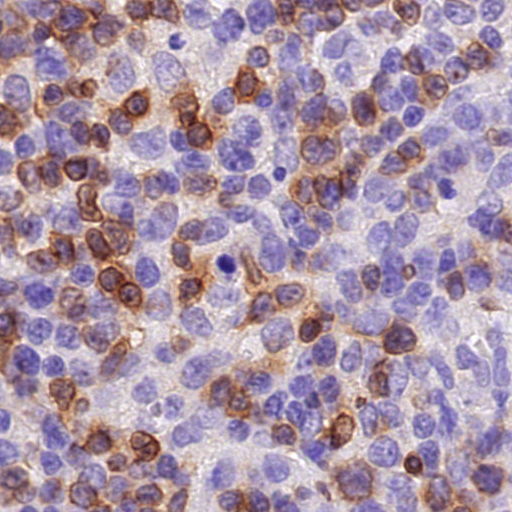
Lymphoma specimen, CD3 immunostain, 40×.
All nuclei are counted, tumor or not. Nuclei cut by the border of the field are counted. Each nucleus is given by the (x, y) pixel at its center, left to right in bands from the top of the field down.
40% of the counted nuclei are positive (95 positive).
Positive:
(40, 32); (49, 8); (70, 17); (74, 42); (86, 54); (92, 6); (107, 28); (136, 10); (164, 9); (286, 11)
(305, 2); (324, 2); (334, 15); (350, 3); (406, 10); (419, 59); (477, 55); (6, 121); (52, 94); (88, 88)
(120, 122); (136, 104); (185, 107); (246, 81); (314, 110); (337, 111); (363, 108); (435, 85); (456, 70); (29, 176)
(50, 174); (75, 168); (80, 132); (100, 135); (154, 183); (198, 135); (202, 182); (304, 190); (317, 149); (349, 175)
(372, 144); (391, 128); (392, 164); (409, 149); (500, 136); (62, 247); (87, 202); (96, 243); (119, 234); (180, 254)
(190, 230); (331, 195); (501, 229); (7, 287); (41, 261); (72, 301); (110, 278); (129, 294); (189, 288); (262, 306)
(289, 293); (371, 276); (454, 284); (6, 324); (22, 322); (95, 339); (113, 360); (179, 342); (308, 329); (324, 350)
(400, 340); (23, 386); (61, 392); (97, 443); (143, 444); (220, 390); (238, 402); (284, 434); (341, 430); (15, 476)
(23, 493); (48, 489); (82, 494); (116, 461); (116, 488); (127, 505); (149, 493); (177, 501); (230, 498); (257, 501)
(354, 484); (413, 465); (438, 492); (462, 508); (488, 477)